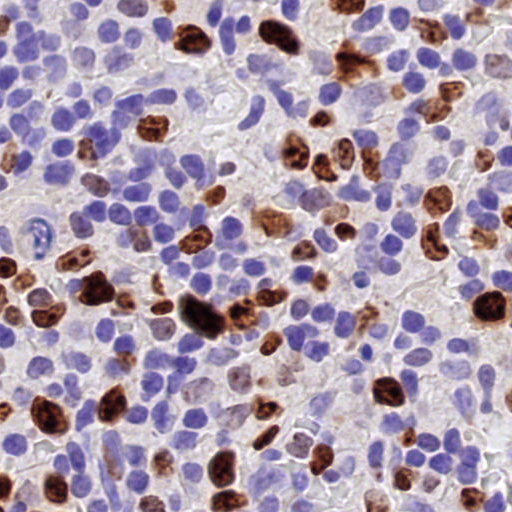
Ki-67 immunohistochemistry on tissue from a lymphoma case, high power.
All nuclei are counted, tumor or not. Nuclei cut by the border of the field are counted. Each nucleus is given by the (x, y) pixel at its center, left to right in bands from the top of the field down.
Positive:
(3, 23); (132, 7); (168, 5); (191, 38); (278, 35); (346, 5); (351, 59); (430, 29); (476, 16); (152, 127)
(319, 119); (433, 109); (450, 89); (497, 65); (9, 156); (85, 149); (94, 183); (226, 167); (294, 152); (322, 167)
(345, 153); (370, 162); (483, 159); (80, 224); (139, 237); (194, 240); (215, 195); (272, 221); (303, 249); (315, 199)
(334, 213); (344, 231); (432, 241); (437, 201); (483, 238); (507, 216); (2, 296); (7, 266); (13, 314); (24, 280)
(39, 297); (47, 315); (75, 258); (95, 288); (125, 301); (157, 283); (161, 306); (200, 314); (242, 313); (270, 295)
(320, 279); (365, 316); (490, 306); (127, 359); (162, 328); (240, 378); (269, 342); (284, 375); (4, 410); (47, 415)
(113, 404); (197, 390); (234, 415); (264, 407); (265, 436); (299, 445); (387, 391); (409, 437); (508, 399); (4, 486)
(27, 492); (55, 487); (112, 453); (151, 504); (163, 462); (222, 467); (227, 500); (320, 458); (375, 500); (402, 478)
(429, 482); (472, 497)
Negative:
(2, 48); (13, 11); (22, 28); (26, 49); (32, 9); (48, 40); (71, 29); (78, 10); (82, 58); (92, 1)
(108, 31); (118, 59); (132, 36); (163, 28); (214, 13); (227, 34); (242, 25); (260, 63); (289, 8); (320, 62)
(369, 18); (373, 44); (398, 18); (398, 59); (427, 57); (429, 4); (455, 25); (462, 59); (483, 2); (7, 76)
(18, 123); (19, 97); (30, 72); (35, 109); (55, 67); (63, 119); (73, 89); (81, 108); (102, 95); (119, 119)
(131, 104); (160, 96); (192, 97); (253, 111); (279, 94); (300, 108); (329, 93); (369, 95); (413, 81); (444, 69)
(484, 102); (493, 113); (503, 123); (2, 182); (3, 133); (22, 161); (34, 136); (59, 172); (62, 146); (95, 129)
(107, 140); (116, 180); (138, 173); (141, 154); (166, 156); (174, 176); (192, 165); (207, 175); (294, 188); (352, 190)
(365, 138); (391, 167); (403, 149); (407, 128); (436, 166); (440, 132); (456, 146); (489, 138); (500, 180); (505, 155)
(5, 240); (39, 235); (95, 210); (119, 213); (122, 238); (137, 192); (145, 214); (163, 232); (168, 200); (169, 253)
(181, 217); (196, 215); (229, 243); (230, 226); (247, 202); (296, 232); (324, 240); (367, 254); (368, 229); (382, 194)
(390, 244); (403, 224); (411, 193); (452, 222); (472, 207); (487, 198); (487, 220); (72, 285); (121, 275); (179, 268)
(201, 282); (202, 258); (222, 280); (227, 262); (237, 287); (253, 267); (262, 319); (264, 282); (299, 308); (302, 273)
(322, 313); (360, 279); (388, 265); (467, 265); (472, 288); (502, 280); (1, 362); (5, 336); (38, 366); (49, 337)
(75, 360); (105, 330); (113, 368); (123, 342); (157, 358); (174, 380); (184, 363); (189, 342); (221, 355); (235, 339)
(251, 334); (293, 336); (308, 330); (316, 349); (344, 323); (352, 366); (366, 351); (377, 330); (401, 340); (409, 383)
(411, 321); (417, 357); (429, 335); (454, 368); (457, 345); (14, 443); (21, 395); (53, 389); (71, 389); (85, 415)
(136, 414); (150, 384); (161, 417); (183, 439); (194, 418); (223, 438); (321, 402); (357, 384); (390, 424); (427, 441)
(464, 401); (486, 385); (19, 507); (61, 463); (75, 455); (80, 484); (97, 506); (108, 486); (134, 453); (137, 480)
(175, 501); (191, 471); (262, 479); (268, 503); (271, 454); (299, 480); (300, 505); (329, 475); (347, 466); (375, 454)
(395, 458); (414, 457); (416, 505); (441, 462); (465, 474); (469, 454); (495, 503)
29% of the counted nuclei are positive (82 of 279).